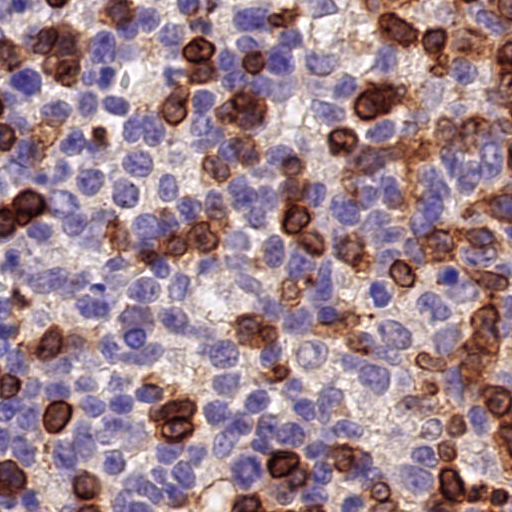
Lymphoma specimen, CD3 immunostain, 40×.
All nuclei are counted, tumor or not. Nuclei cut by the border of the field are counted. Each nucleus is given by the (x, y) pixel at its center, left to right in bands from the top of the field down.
32% of the counted nuclei are positive (71 of 223).
Positive:
(8, 55) (44, 40) (49, 63) (56, 3) (67, 42) (117, 11) (198, 49) (253, 62) (283, 15) (386, 3)
(396, 29) (434, 40) (505, 7) (506, 52) (0, 107) (68, 72) (176, 105) (201, 71) (242, 110) (374, 101)
(503, 90) (6, 136) (44, 133) (98, 135) (216, 168) (251, 156) (290, 166) (369, 161) (446, 129) (5, 221)
(27, 205) (117, 234) (147, 255) (176, 245) (202, 237) (296, 218) (312, 242) (351, 248) (439, 241) (479, 235)
(502, 206) (289, 290) (402, 273) (483, 316) (488, 279) (48, 345) (248, 325) (263, 336) (278, 373) (430, 362)
(471, 367) (486, 340) (8, 384) (56, 416) (176, 408) (177, 428) (455, 425) (497, 399) (11, 476) (85, 485)
(88, 508) (248, 503) (282, 463) (283, 494) (297, 480) (342, 455) (380, 492) (446, 451) (450, 485) (476, 492)
(498, 497)
Negative:
(19, 5) (101, 48) (126, 30) (147, 18) (170, 34) (187, 6) (227, 59) (245, 43) (250, 19) (280, 60)
(290, 38) (322, 62) (323, 8) (387, 58) (443, 14) (489, 21) (9, 100) (26, 81) (55, 109) (87, 104)
(88, 77) (104, 76) (116, 105) (199, 124) (202, 99) (234, 80) (262, 85) (327, 112) (344, 86) (462, 69)
(21, 154) (61, 171) (72, 143) (89, 180) (131, 130) (138, 163) (152, 129) (167, 187) (206, 141) (230, 149)
(276, 153) (342, 140) (379, 131) (426, 175) (452, 159) (468, 175) (491, 159) (38, 231) (60, 202) (73, 224)
(124, 192) (146, 227) (187, 207) (214, 204) (237, 241) (241, 192) (257, 217) (267, 197) (273, 250) (316, 194)
(344, 209) (368, 195) (374, 220) (391, 192) (393, 234) (412, 249) (432, 208) (5, 307) (12, 257) (48, 280)
(92, 306) (115, 263) (136, 317) (143, 289) (160, 268) (173, 318) (177, 286) (236, 261) (247, 283) (297, 265)
(322, 283) (326, 314) (379, 294) (433, 304) (450, 275) (462, 293) (479, 256) (508, 307) (3, 345) (6, 330)
(16, 361) (62, 366) (85, 383) (110, 348) (134, 337) (148, 353) (224, 353) (224, 382) (270, 354) (297, 322)
(311, 353) (351, 361) (374, 377) (387, 354) (394, 334) (446, 339) (452, 383) (3, 439) (9, 407) (28, 416)
(31, 388) (57, 391) (85, 444) (91, 406) (121, 403) (149, 393) (216, 411) (225, 441) (244, 422) (256, 400)
(261, 446) (266, 424) (290, 434) (292, 388) (304, 409) (326, 403) (347, 429) (431, 429) (479, 419) (507, 434)
(7, 500) (22, 450) (29, 500) (63, 455) (113, 462) (121, 500) (139, 506) (148, 490) (158, 474) (168, 452)
(173, 494) (183, 473) (196, 453) (245, 470) (314, 448) (314, 495) (321, 471) (351, 504) (359, 466) (370, 477)
(415, 478) (424, 456)